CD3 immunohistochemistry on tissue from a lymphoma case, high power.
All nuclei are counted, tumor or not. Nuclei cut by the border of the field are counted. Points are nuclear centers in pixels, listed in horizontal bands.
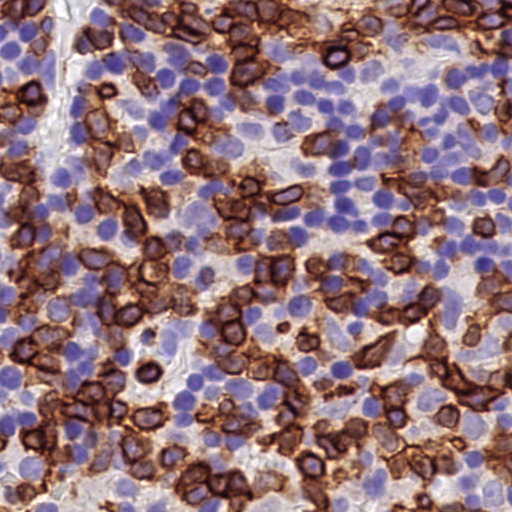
Positive:
(16, 8); (34, 5); (38, 46); (47, 24); (83, 46); (98, 36); (116, 1); (147, 19); (151, 1); (170, 17)
(186, 34); (187, 7); (196, 23); (223, 23); (239, 32); (244, 51); (248, 10); (267, 9); (292, 20); (337, 56)
(350, 34); (369, 24); (397, 10); (417, 5); (426, 14); (444, 21); (458, 5); (490, 20); (507, 10); (507, 35)
(10, 112); (30, 94); (98, 122); (106, 90); (143, 81); (187, 122); (196, 68); (198, 109); (246, 72); (502, 109)
(16, 173); (102, 158); (125, 142); (192, 157); (249, 185); (319, 142); (418, 175); (496, 172); (4, 219); (25, 235)
(29, 195); (40, 212); (43, 233); (106, 201); (133, 218); (153, 246); (156, 202); (176, 239); (217, 245); (231, 207)
(238, 229); (289, 194); (386, 241); (402, 224); (413, 193); (483, 226); (47, 257); (95, 257); (106, 309); (114, 278)
(128, 316); (144, 286); (153, 270); (182, 302); (203, 278); (227, 311); (242, 295); (262, 271); (281, 268); (315, 265)
(338, 302); (402, 262); (414, 311); (428, 294); (489, 284); (502, 301); (24, 348); (46, 362); (49, 335); (114, 380)
(147, 371); (223, 349); (231, 363); (232, 332); (258, 369); (282, 326); (285, 375); (306, 342); (379, 350); (434, 345)
(437, 368); (456, 379); (472, 334); (497, 379); (1, 443); (33, 438); (79, 410); (91, 391); (118, 409); (131, 447)
(147, 417); (206, 413); (225, 407); (230, 426); (249, 429); (264, 439); (285, 413); (290, 436); (294, 398); (328, 446)
(355, 427); (385, 435); (394, 394); (397, 416); (448, 417); (478, 397); (503, 441); (25, 492); (102, 458); (142, 470)
(169, 479); (171, 455); (194, 473); (196, 494); (217, 483); (237, 480); (239, 500); (269, 480); (309, 464); (317, 494)
(396, 464); (419, 461); (424, 500); (507, 461)
CD3-positive cells: 144 (44% of all counted)